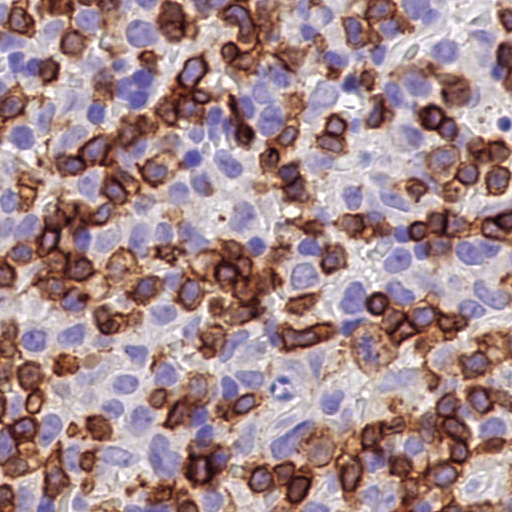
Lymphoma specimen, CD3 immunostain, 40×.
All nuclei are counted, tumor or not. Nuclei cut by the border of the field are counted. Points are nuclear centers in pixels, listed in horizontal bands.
Positive:
(21, 22); (60, 7); (73, 42); (85, 2); (106, 5); (147, 59); (171, 20); (228, 52); (240, 17); (244, 60)
(260, 7); (292, 56); (320, 42); (352, 29); (377, 8); (388, 28); (504, 54); (506, 18); (11, 106); (48, 70)
(103, 92); (145, 123); (168, 110); (188, 110); (192, 72); (201, 97); (291, 104); (335, 125); (366, 79); (376, 112)
(431, 117); (454, 88); (508, 82); (26, 190); (73, 164); (95, 149); (123, 177); (128, 134); (152, 171); (244, 132)
(269, 159); (288, 172); (297, 190); (329, 142); (415, 188); (443, 162); (448, 129); (453, 191); (468, 173); (475, 145)
(497, 179); (498, 150); (21, 252); (48, 241); (56, 220); (100, 214); (115, 192); (169, 251); (233, 248); (312, 227)
(352, 223); (383, 228); (417, 230); (435, 223); (439, 244); (457, 224); (493, 228); (506, 220); (5, 273); (54, 286)
(55, 259); (79, 268); (97, 287); (120, 263); (145, 289); (204, 264); (226, 271); (238, 313); (244, 265); (246, 287)
(300, 304); (333, 258); (377, 303); (423, 316); (8, 341); (29, 373); (66, 364); (110, 320); (206, 351); (214, 336)
(298, 338); (324, 330); (372, 348); (391, 320); (403, 332); (451, 321); (475, 361); (1, 402); (24, 427); (34, 400)
(72, 429); (98, 427); (157, 396); (177, 413); (243, 403); (372, 434); (396, 426); (427, 427); (446, 405); (452, 427)
(479, 401); (493, 445); (5, 498); (15, 467); (27, 448); (53, 459); (56, 482); (86, 484); (87, 460); (160, 495)
(187, 506); (199, 470); (219, 459); (260, 479); (284, 472); (297, 488); (349, 470); (399, 466); (410, 487); (444, 474)
(451, 507); (458, 451)
Negative:
(2, 11); (10, 42); (16, 60); (53, 28); (88, 20); (140, 33); (147, 3); (202, 5); (217, 3); (303, 8)
(307, 32); (325, 15); (332, 58); (378, 54); (414, 7); (430, 16); (446, 51); (482, 35); (2, 87); (32, 66)
(45, 117); (95, 113); (103, 75); (118, 64); (123, 88); (138, 98); (141, 78); (213, 116); (225, 124); (247, 106)
(261, 92); (269, 119); (279, 75); (320, 99); (350, 83); (394, 94); (416, 84); (497, 73); (503, 123); (23, 136)
(70, 137); (89, 183); (139, 148); (192, 157); (196, 133); (202, 184); (227, 162); (286, 135); (413, 136); (6, 226)
(8, 200); (26, 226); (80, 239); (107, 239); (139, 238); (142, 203); (163, 231); (178, 192); (191, 235); (241, 214)
(255, 245); (309, 246); (351, 196); (374, 216); (394, 200); (401, 233); (421, 249); (468, 253); (488, 247); (73, 300)
(165, 314); (171, 280); (189, 292); (303, 275); (354, 297); (397, 260); (399, 292); (471, 309); (489, 295); (34, 340)
(71, 336); (125, 383); (136, 353); (165, 375); (191, 328); (232, 344); (249, 377); (273, 331); (316, 360); (350, 327)
(5, 445); (14, 406); (49, 428); (112, 407); (141, 417); (197, 387); (199, 416); (204, 436); (229, 387); (243, 444)
(281, 388); (290, 439); (331, 401); (411, 447); (493, 427); (24, 500); (46, 505); (72, 457); (79, 504); (116, 456)
(132, 508); (156, 507); (163, 456); (212, 501); (313, 507); (319, 449); (369, 495); (373, 461); (389, 499); (423, 506)
(474, 484)
CD3-positive cells: 132 of 253 (52%)